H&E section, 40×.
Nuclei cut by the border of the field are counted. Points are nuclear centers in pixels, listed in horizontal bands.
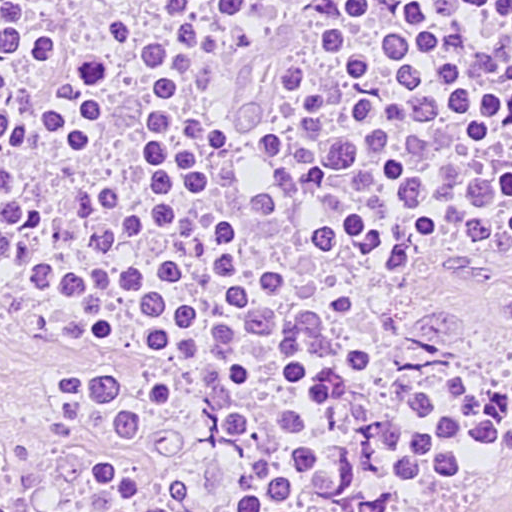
The field holds 154 nuclei.
Nuclei:
(9, 40), (10, 11), (42, 48), (118, 31), (153, 53), (176, 5), (181, 63), (187, 34), (208, 43), (229, 6)
(242, 39), (327, 7), (331, 41), (355, 7), (391, 4), (393, 45), (412, 12), (425, 40), (447, 7), (453, 41)
(475, 2), (502, 6), (2, 123), (23, 102), (51, 120), (67, 91), (89, 108), (90, 72), (157, 121), (163, 87)
(192, 127), (203, 78), (248, 116), (292, 77), (310, 123), (313, 103), (356, 67), (361, 108), (394, 111), (406, 77)
(424, 108), (448, 72), (458, 100), (481, 64), (489, 103), (5, 180), (17, 136), (77, 139), (154, 152), (162, 181)
(186, 158), (195, 180), (216, 138), (269, 144), (283, 180), (304, 156), (313, 175), (341, 154), (361, 179), (376, 139)
(392, 168), (409, 190), (414, 145), (476, 130), (480, 191), (505, 183), (3, 243), (11, 211), (20, 251), (31, 219)
(84, 205), (102, 240), (107, 196), (131, 224), (161, 213), (184, 226), (223, 232), (262, 203), (323, 237), (353, 223)
(369, 241), (397, 255), (425, 224), (476, 228), (502, 241), (40, 274), (71, 285), (91, 304), (99, 278), (130, 279)
(152, 303), (169, 271), (184, 315), (224, 265), (235, 295), (270, 281), (341, 303), (456, 261), (476, 273), (73, 328)
(101, 328), (156, 339), (186, 346), (209, 374), (221, 333), (222, 350), (236, 372), (259, 321), (289, 330), (289, 347)
(294, 371), (308, 322), (320, 345), (331, 381), (358, 358), (440, 327), (59, 429), (69, 384), (70, 408), (103, 388)
(125, 423), (159, 393), (165, 441), (218, 398), (233, 423), (290, 421), (319, 393), (387, 433), (399, 387), (419, 442)
(420, 403), (446, 428), (456, 385), (469, 404), (483, 432), (491, 412), (499, 400), (19, 452), (30, 479), (68, 467)
(102, 498), (103, 471), (127, 487), (178, 491), (246, 481), (248, 503), (261, 468), (280, 488), (303, 458), (340, 476)
(348, 502), (375, 503), (405, 467), (445, 463)